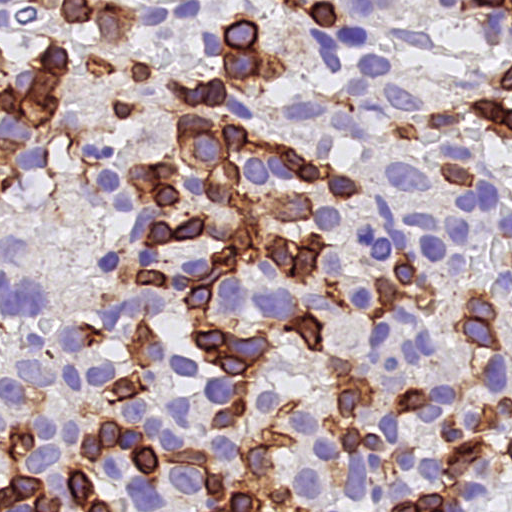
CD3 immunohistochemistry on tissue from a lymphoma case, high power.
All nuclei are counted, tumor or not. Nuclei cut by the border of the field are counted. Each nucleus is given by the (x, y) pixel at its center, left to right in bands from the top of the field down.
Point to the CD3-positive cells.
(53, 57), (75, 10), (109, 26), (240, 34), (240, 62), (322, 13), (491, 2), (122, 109), (140, 71), (192, 121)
(195, 94), (215, 91), (442, 119), (491, 110), (507, 79), (508, 119), (143, 176), (207, 146), (234, 135), (291, 159)
(308, 172), (339, 184), (455, 175), (160, 231), (166, 196), (189, 229), (281, 255), (292, 206), (150, 277), (179, 281)
(198, 296), (303, 260), (403, 272), (479, 308), (210, 338), (233, 365), (247, 346), (306, 328), (339, 365), (479, 332)
(26, 440), (90, 446), (109, 433), (123, 388), (129, 438), (222, 418), (346, 402), (351, 439), (372, 441), (413, 399)
(449, 430), (505, 406), (25, 484), (47, 504), (78, 485), (98, 506), (146, 459), (187, 455), (213, 483), (240, 502)
(256, 460), (279, 493), (404, 507), (429, 502), (451, 508)
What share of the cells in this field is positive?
39% (65 positive).